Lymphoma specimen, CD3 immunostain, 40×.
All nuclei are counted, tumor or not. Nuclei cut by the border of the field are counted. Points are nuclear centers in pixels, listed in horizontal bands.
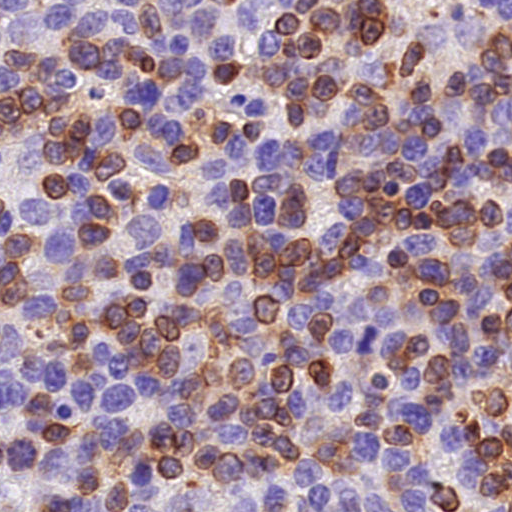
Positive:
(19, 59), (84, 54), (114, 47), (140, 59), (149, 19), (287, 24), (288, 47), (304, 5), (309, 44), (325, 19)
(370, 6), (371, 30), (411, 58), (490, 60), (503, 45), (8, 110), (29, 99), (48, 64), (54, 103), (58, 124)
(108, 70), (130, 118), (170, 68), (225, 72), (277, 74), (294, 114), (297, 88), (324, 87), (363, 94), (374, 117)
(421, 93), (455, 84), (482, 93), (502, 83), (54, 185), (55, 152), (79, 130), (109, 166), (119, 189), (183, 153)
(220, 132), (238, 189), (253, 130), (292, 154), (348, 182), (372, 180), (400, 171), (431, 128), (437, 179), (454, 154)
(498, 156), (506, 172), (17, 245), (93, 233), (99, 206), (205, 229), (239, 215), (255, 242), (290, 214), (295, 252)
(296, 192), (349, 246), (363, 227), (383, 213), (403, 218), (422, 220), (456, 214), (464, 236), (490, 214), (8, 272)
(17, 293), (63, 316), (76, 292), (106, 267), (114, 316), (136, 307), (141, 279), (185, 313), (189, 278), (213, 266)
(263, 265), (266, 308), (310, 282), (332, 268), (378, 294), (397, 257), (429, 295), (432, 270), (445, 310), (503, 270)
(508, 292), (79, 332), (129, 331), (149, 342), (166, 327), (168, 362), (211, 376), (218, 332), (240, 373), (281, 378)
(296, 355), (319, 325), (320, 371), (397, 363), (417, 346), (435, 368), (491, 324), (508, 322), (55, 433), (132, 443)
(161, 436), (183, 443), (188, 386), (223, 406), (258, 411), (263, 434), (282, 417), (286, 446), (368, 418), (397, 435)
(472, 432), (490, 446), (496, 401), (506, 433), (20, 455), (61, 504), (88, 480), (117, 496), (169, 467), (205, 456)
(227, 468), (327, 451), (445, 497), (492, 484)
56% of the counted nuclei are positive (134 positive).